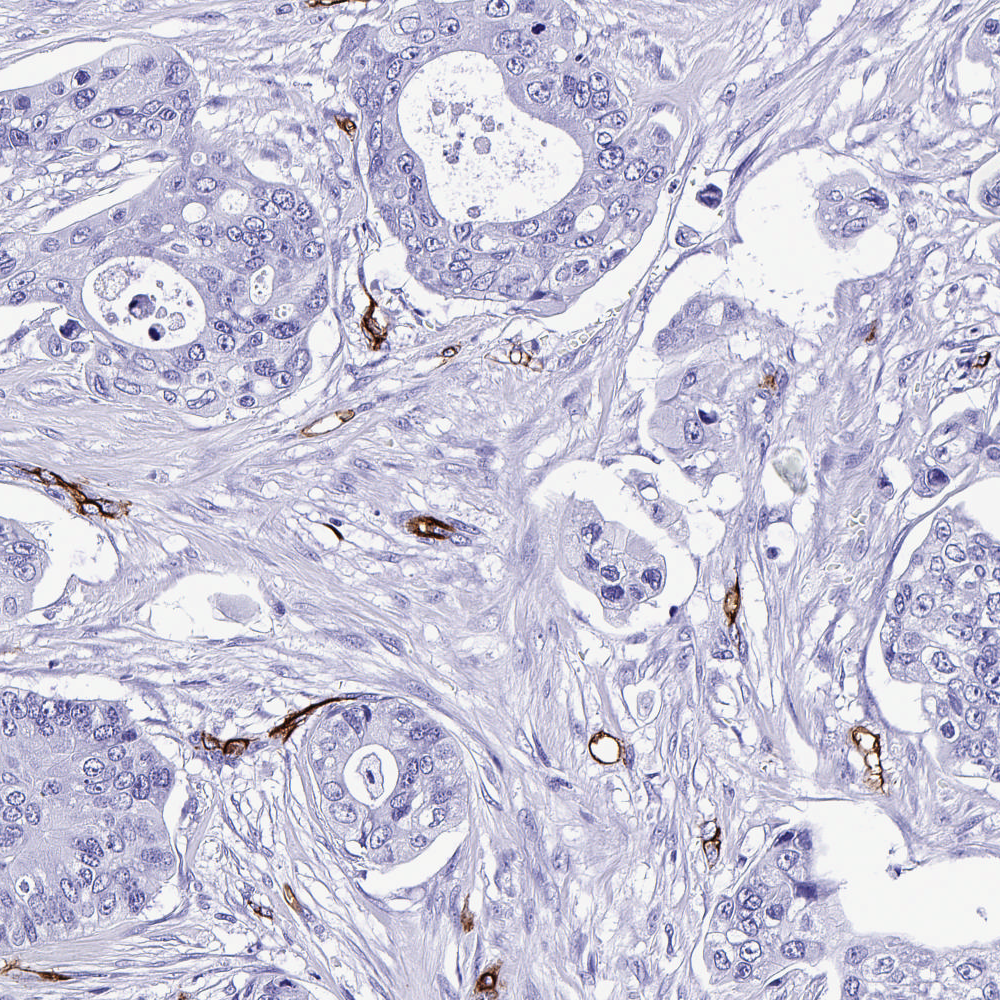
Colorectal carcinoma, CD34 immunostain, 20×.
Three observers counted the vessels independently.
The field holds about 18 CD34-positive vessels, or roughly 70 per mm². The observers' counts ran from 16 to 22.